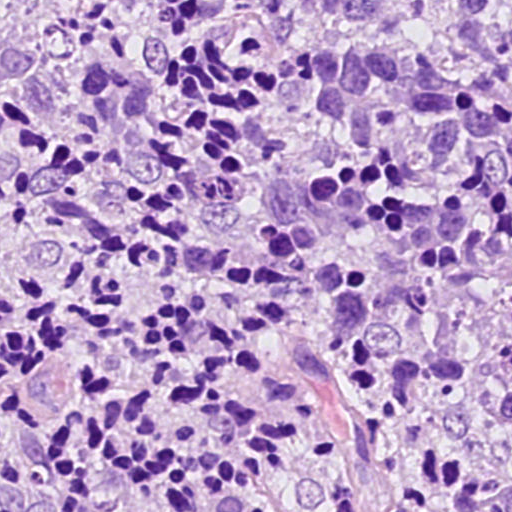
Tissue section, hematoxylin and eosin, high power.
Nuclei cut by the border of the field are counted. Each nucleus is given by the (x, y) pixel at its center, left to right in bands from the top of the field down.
Nuclei:
(15, 60), (57, 42), (73, 23), (84, 37), (95, 10), (106, 22), (116, 45), (155, 54), (167, 13), (177, 25)
(187, 8), (188, 53), (207, 10), (210, 50), (248, 43), (273, 5), (281, 28), (330, 5), (330, 36), (358, 8)
(417, 7), (421, 58), (471, 4), (471, 32), (501, 47), (14, 112), (36, 94), (87, 121), (95, 81), (105, 106)
(118, 78), (136, 97), (172, 73), (189, 87), (196, 119), (200, 76), (217, 72), (221, 99), (223, 127), (240, 73)
(246, 97), (264, 79), (285, 68), (289, 91), (304, 64), (325, 65), (329, 101), (352, 73), (359, 125), (381, 65)
(384, 116), (428, 78), (431, 101), (463, 100), (478, 122), (483, 81), (500, 71), (501, 112), (7, 164), (21, 181)
(31, 138), (47, 179), (59, 155), (69, 190), (74, 165), (83, 138), (90, 155), (111, 155), (115, 188), (143, 166)
(158, 144), (170, 128), (171, 159), (175, 191), (187, 178), (210, 191), (211, 150), (216, 138), (224, 187), (229, 164)
(253, 131), (271, 147), (322, 187), (346, 173), (368, 173), (383, 155), (392, 173), (418, 161), (443, 135), (471, 181)
(478, 163), (484, 189), (495, 166), (509, 147), (18, 213), (43, 253), (52, 220), (69, 208), (95, 227), (112, 243)
(134, 194), (135, 252), (152, 254), (156, 202), (157, 227), (169, 255), (177, 226), (221, 215), (268, 231), (280, 245)
(281, 201), (301, 236), (349, 199), (355, 219), (375, 212), (391, 203), (393, 221), (415, 211), (420, 235), (446, 255)
(449, 224), (452, 202), (471, 244), (491, 246), (499, 201), (503, 223), (4, 306), (29, 286), (39, 310), (73, 274)
(78, 309), (95, 285), (98, 319), (101, 258), (108, 298), (113, 284), (165, 271), (166, 309), (167, 291), (181, 315)
(197, 259), (197, 302), (219, 258), (227, 298), (238, 274), (265, 274), (272, 311), (296, 262), (329, 276), (348, 308)
(354, 277), (387, 296), (390, 263), (417, 298), (429, 257), (459, 278), (1, 369), (13, 357), (14, 339), (27, 363)
(30, 345), (39, 355), (47, 333), (59, 330), (85, 374), (90, 346), (108, 332), (111, 361), (128, 324), (130, 345)
(145, 354), (149, 321), (152, 335), (160, 372), (169, 332), (176, 346), (204, 377), (213, 362), (219, 334), (246, 360)
(251, 323), (309, 362), (334, 343), (360, 353), (362, 377), (382, 338), (405, 371), (446, 368), (504, 351), (10, 402)
(26, 417), (31, 445), (41, 389), (60, 435), (73, 418), (94, 433), (97, 385), (110, 413), (135, 404), (145, 426)
(184, 432), (185, 393), (211, 393), (216, 419), (238, 412), (261, 444), (277, 389), (277, 429), (302, 410), (323, 447)
(360, 442), (372, 428), (388, 409), (403, 398), (411, 433), (446, 389), (455, 423), (507, 405), (8, 472), (10, 498)
(36, 476), (42, 506), (53, 451), (63, 466), (69, 504), (79, 487), (109, 449), (122, 461), (137, 451), (137, 473)
(155, 467), (165, 456), (176, 474), (177, 499), (187, 462), (187, 490), (208, 459), (212, 482), (226, 470), (229, 505)
(241, 477), (251, 464), (256, 509), (272, 458), (309, 492), (339, 492), (344, 506), (389, 462), (413, 495), (430, 464)
(449, 471), (464, 502), (470, 488), (489, 485), (495, 508), (500, 451)
The field holds 256 nuclei.